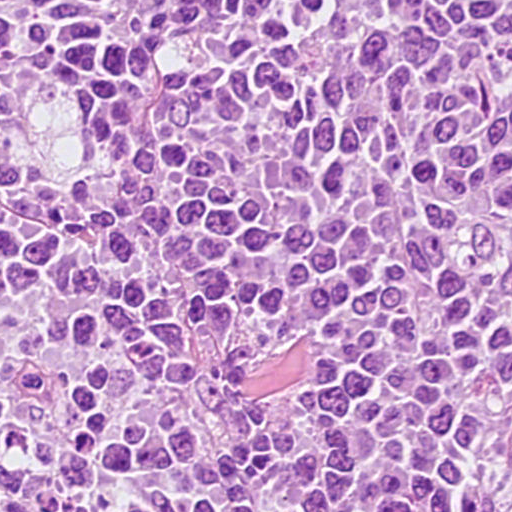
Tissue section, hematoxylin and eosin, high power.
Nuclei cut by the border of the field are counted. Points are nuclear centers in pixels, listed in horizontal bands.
The field holds 219 nuclei.
Nuclei:
(2, 31); (36, 33); (38, 1); (39, 60); (64, 10); (77, 31); (80, 55); (113, 59); (134, 24); (137, 60)
(150, 42); (157, 19); (184, 14); (210, 5); (231, 4); (239, 46); (249, 7); (261, 2); (274, 28); (283, 55)
(311, 3); (337, 31); (372, 47); (393, 3); (412, 1); (416, 45); (435, 21); (454, 12); (464, 59); (472, 30)
(482, 8); (503, 24); (509, 54); (2, 105); (65, 73); (84, 102); (100, 127); (102, 88); (119, 111); (173, 80)
(178, 111); (191, 98); (205, 77); (226, 105); (239, 84); (271, 79); (293, 114); (332, 90); (354, 82); (363, 122)
(396, 85); (432, 100); (439, 68); (449, 102); (468, 92); (483, 103); (7, 176); (32, 174); (78, 189); (86, 154)
(118, 143); (128, 183); (143, 160); (165, 130); (172, 154); (194, 186); (197, 167); (211, 155); (233, 163); (252, 142)
(270, 167); (300, 142); (300, 176); (323, 134); (332, 178); (348, 140); (375, 153); (390, 141); (391, 164); (423, 170)
(445, 128); (454, 184); (462, 155); (475, 176); (496, 130); (501, 162); (6, 244); (39, 249); (45, 192); (53, 214)
(71, 227); (102, 218); (119, 245); (121, 208); (144, 194); (155, 217); (180, 244); (189, 210); (211, 247); (217, 195)
(220, 221); (248, 209); (254, 237); (297, 237); (331, 230); (358, 238); (378, 221); (381, 193); (432, 250); (439, 216)
(481, 240); (504, 196); (20, 275); (60, 280); (85, 279); (114, 289); (115, 315); (132, 295); (156, 309); (190, 260)
(196, 308); (213, 282); (219, 314); (247, 292); (269, 299); (296, 274); (319, 297); (322, 258); (338, 293); (357, 274)
(363, 302); (389, 297); (393, 272); (416, 256); (449, 283); (456, 310); (484, 316); (485, 278); (507, 280); (30, 380)
(57, 328); (82, 327); (97, 377); (121, 377); (132, 333); (142, 347); (152, 366); (167, 333); (179, 372); (214, 372)
(235, 374); (237, 353); (324, 370); (330, 328); (349, 351); (355, 383); (365, 338); (371, 362); (395, 379); (402, 327)
(428, 347); (433, 369); (463, 339); (467, 361); (499, 337); (505, 366); (34, 412); (82, 397); (82, 440); (95, 422)
(133, 433); (165, 420); (181, 443); (204, 389); (241, 423); (254, 415); (260, 442); (282, 441); (306, 399); (324, 420)
(333, 400); (364, 446); (370, 411); (387, 421); (414, 412); (426, 394); (426, 441); (440, 419); (465, 430); (8, 480)
(14, 506); (42, 452); (47, 501); (73, 470); (116, 456); (153, 457); (160, 502); (203, 506); (204, 474); (225, 465)
(235, 492); (240, 452); (240, 509); (249, 470); (260, 460); (304, 468); (315, 502); (335, 484); (337, 451); (371, 489)
(389, 482); (392, 449); (396, 507); (420, 460); (421, 486); (439, 502); (447, 471); (468, 505); (486, 504)